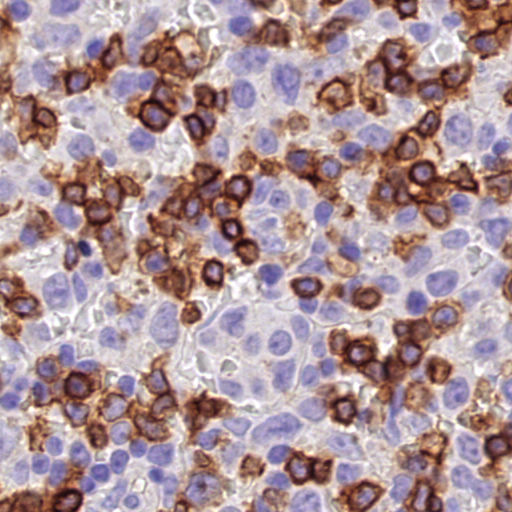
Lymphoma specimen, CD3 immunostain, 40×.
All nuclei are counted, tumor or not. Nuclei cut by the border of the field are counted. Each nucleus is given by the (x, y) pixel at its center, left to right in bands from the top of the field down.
48% of the counted nuclei are positive (107 positive).
Positive:
(1, 23); (112, 51); (150, 55); (172, 63); (188, 45); (272, 34); (334, 33); (393, 55); (406, 7); (475, 3)
(486, 43); (503, 13); (25, 107); (44, 116); (77, 82); (153, 115); (164, 95); (194, 126); (205, 96); (206, 117)
(221, 101); (297, 123); (336, 94); (376, 76); (398, 83); (428, 124); (431, 90); (455, 75); (508, 96); (74, 191)
(129, 184); (186, 188); (203, 173); (211, 189); (238, 188); (247, 160); (270, 166); (296, 157); (385, 190); (407, 148)
(422, 172); (463, 177); (500, 183); (70, 253); (97, 214); (106, 235); (112, 195); (115, 252); (165, 227); (172, 205)
(192, 207); (222, 208); (232, 227); (247, 251); (401, 195); (437, 214); (6, 287); (22, 305); (122, 303); (155, 262)
(174, 280); (190, 312); (213, 273); (307, 285); (342, 265); (367, 299); (444, 315); (508, 287); (11, 328); (47, 368)
(156, 381); (339, 342); (359, 354); (375, 370); (394, 368); (401, 328); (411, 353); (419, 329); (438, 370); (40, 392)
(77, 412); (78, 385); (97, 434); (113, 405); (149, 427); (162, 403); (203, 411); (345, 409); (366, 416); (384, 393)
(415, 397); (433, 443); (481, 421); (498, 445); (4, 506); (28, 502); (68, 501); (180, 506); (201, 458); (251, 466)
(273, 496); (299, 467); (320, 469); (363, 495); (420, 497); (435, 504); (501, 495)